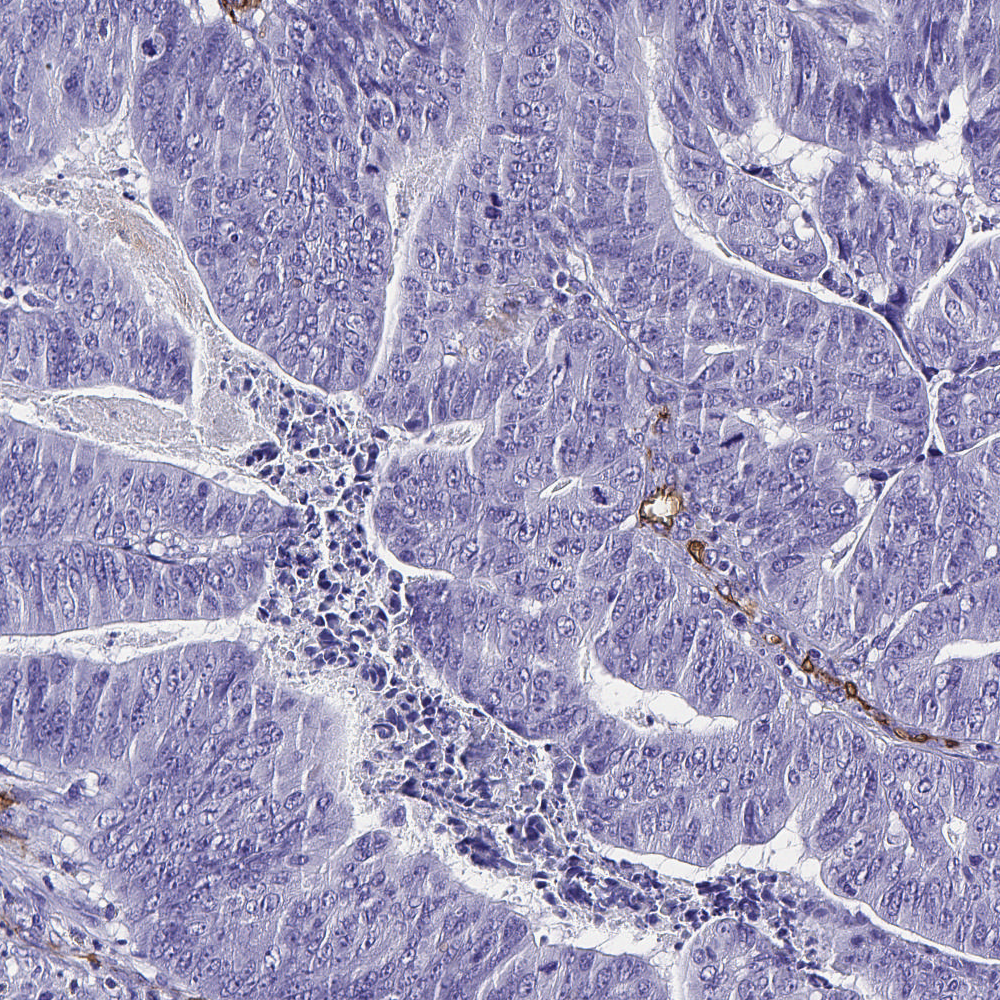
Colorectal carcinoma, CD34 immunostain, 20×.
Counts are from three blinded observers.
The field holds about 10 CD34-positive vessels, or roughly 40 per mm². The observers' counts ran from 8 to 11.